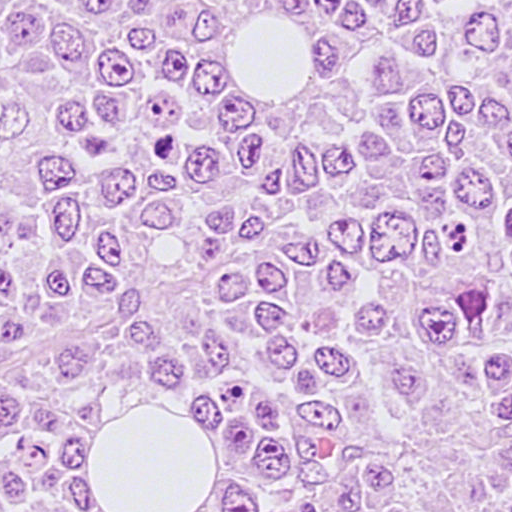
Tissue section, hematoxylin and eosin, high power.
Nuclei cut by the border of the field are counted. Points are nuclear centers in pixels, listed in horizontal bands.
Nuclei:
(23, 27), (66, 41), (96, 5), (137, 4), (142, 37), (174, 15), (205, 26), (295, 5), (324, 56), (326, 4)
(352, 14), (406, 11), (424, 42), (482, 31), (12, 120), (72, 115), (106, 106), (115, 66), (163, 109), (173, 64)
(209, 77), (234, 113), (388, 76), (390, 118), (427, 110), (460, 99), (493, 111), (54, 172), (95, 145), (117, 184)
(160, 182), (163, 146), (202, 164), (248, 150), (271, 182), (304, 165), (337, 160), (372, 146), (432, 166), (455, 133)
(472, 188), (509, 142), (24, 231), (66, 217), (109, 249), (155, 215), (210, 248), (220, 219), (251, 227), (301, 251)
(345, 234), (392, 235), (430, 245), (432, 202), (454, 235), (508, 222), (4, 280), (57, 283), (100, 279), (128, 302)
(232, 286), (268, 315), (270, 277), (336, 274), (370, 317), (471, 302), (11, 331), (72, 361), (143, 334), (166, 371)
(215, 350), (280, 352), (305, 379), (322, 320), (331, 361), (405, 379), (437, 324), (466, 373), (496, 368), (8, 410)
(44, 419), (84, 413), (205, 412), (231, 397), (238, 435), (267, 415), (305, 445), (318, 413), (324, 447), (355, 405)
(505, 407), (12, 482), (33, 456), (50, 476), (72, 452), (80, 493), (235, 500), (270, 458), (306, 507), (312, 472)
(345, 500), (351, 452), (379, 476)
The field holds 103 nuclei.